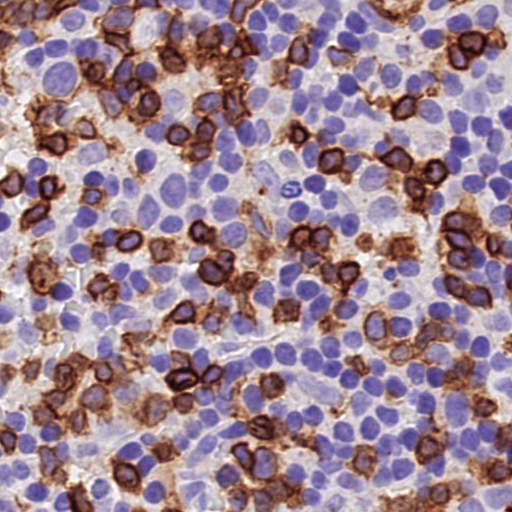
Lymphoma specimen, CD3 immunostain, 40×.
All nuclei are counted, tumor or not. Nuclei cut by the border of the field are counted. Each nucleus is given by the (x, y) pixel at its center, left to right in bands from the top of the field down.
Positive:
(4, 38); (41, 10); (65, 4); (117, 40); (149, 2); (172, 61); (175, 31); (209, 37); (237, 52); (240, 9)
(297, 51); (457, 55); (471, 41); (496, 38); (48, 113); (66, 117); (95, 71); (109, 101); (122, 70); (123, 94)
(133, 85); (145, 70); (149, 103); (207, 101); (234, 102); (404, 107); (11, 184); (47, 187); (55, 142); (85, 128)
(177, 134); (200, 150); (205, 130); (298, 133); (331, 160); (397, 159); (415, 188); (433, 172); (35, 213); (92, 196)
(97, 250); (130, 240); (159, 249); (201, 232); (299, 236); (321, 237); (403, 247); (455, 220); (457, 239); (492, 245)
(42, 276); (98, 283); (183, 312); (210, 272); (225, 258); (285, 311); (328, 272); (348, 271); (455, 286); (457, 258)
(478, 296); (507, 275); (30, 369); (63, 376); (103, 371); (182, 378); (212, 373); (375, 325); (399, 351); (425, 336)
(7, 439); (42, 414); (55, 398); (77, 420); (94, 396); (155, 409); (183, 402); (260, 426); (272, 385); (425, 446)
(483, 407); (47, 460); (79, 500); (126, 475); (162, 451); (227, 475); (236, 499); (242, 454); (261, 501); (263, 463)
(279, 489); (362, 463); (440, 492); (497, 471)
29% of the counted nuclei are positive (94 positive).